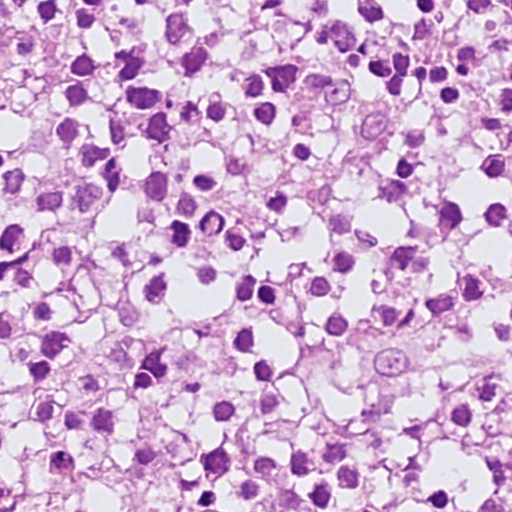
Tissue section, hematoxylin and eosin, high power.
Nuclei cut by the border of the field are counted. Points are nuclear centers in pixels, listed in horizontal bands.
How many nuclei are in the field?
The field holds 136 nuclei.
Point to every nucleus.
(18, 1) (25, 47) (46, 10) (83, 17) (91, 1) (129, 63) (140, 1) (174, 27) (193, 59) (210, 39)
(271, 3) (319, 7) (322, 34) (341, 36) (352, 59) (361, 48) (369, 9) (400, 63) (419, 30) (424, 4)
(438, 16) (465, 52) (477, 4) (490, 24) (499, 44) (506, 2) (76, 94) (82, 65) (142, 96) (157, 127)
(190, 112) (215, 110) (253, 84) (265, 112) (280, 76) (301, 121) (316, 80) (337, 92) (374, 124) (378, 67)
(393, 84) (419, 73) (437, 73) (448, 94) (461, 69) (490, 122) (506, 99) (1, 160) (12, 180) (67, 129)
(92, 154) (109, 165) (114, 181) (116, 130) (156, 185) (203, 181) (235, 166) (300, 151) (391, 189) (403, 168)
(414, 138) (493, 165) (9, 236) (49, 199) (61, 254) (88, 196) (121, 253) (145, 215) (179, 233) (185, 204)
(211, 222) (234, 238) (277, 202) (324, 193) (338, 222) (366, 237) (403, 255) (448, 216) (494, 214) (9, 264)
(22, 276) (41, 310) (125, 312) (154, 258) (155, 288) (205, 273) (245, 287) (267, 293) (318, 286) (343, 260)
(388, 315) (406, 318) (420, 263) (439, 303) (471, 287) (4, 328) (38, 369) (53, 343) (88, 381) (121, 356)
(141, 380) (155, 362) (202, 328) (243, 339) (262, 370) (336, 325) (390, 361) (461, 324) (501, 330) (45, 410)
(71, 419) (101, 420) (191, 386) (223, 410) (268, 403) (378, 407) (412, 431) (461, 414) (485, 390) (61, 461)
(144, 455) (187, 484) (206, 497) (215, 462) (248, 489) (264, 464) (289, 499) (299, 462) (318, 495) (334, 452)
(347, 476) (410, 478) (412, 463) (437, 498) (490, 506) (495, 470)